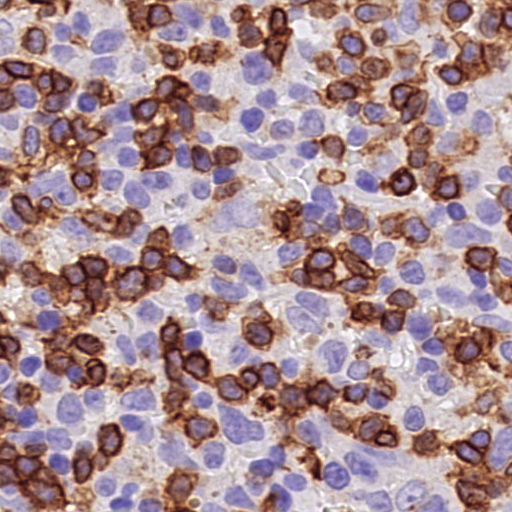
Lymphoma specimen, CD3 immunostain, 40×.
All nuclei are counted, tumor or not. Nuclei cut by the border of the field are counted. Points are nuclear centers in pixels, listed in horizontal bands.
Positive:
(3, 2); (35, 40); (46, 9); (158, 15); (169, 59); (206, 52); (237, 14); (248, 33); (276, 45); (277, 18)
(322, 61); (351, 44); (371, 11); (378, 36); (458, 9); (470, 51); (488, 24); (507, 17); (2, 75); (4, 98)
(18, 68); (43, 81); (54, 102); (59, 81); (94, 88); (146, 109); (165, 88); (184, 115); (206, 103); (340, 90)
(359, 82); (373, 67); (400, 94); (414, 105); (450, 75); (58, 129); (81, 179); (83, 131); (85, 155); (152, 135)
(158, 155); (199, 158); (226, 155); (227, 189); (331, 176); (333, 146); (402, 183); (417, 158); (420, 133); (447, 186)
(23, 208); (44, 202); (97, 220); (126, 222); (159, 238); (280, 220); (294, 207); (506, 197); (509, 223); (30, 273)
(73, 274); (94, 266); (94, 289); (134, 280); (152, 259); (176, 267); (214, 306); (258, 313); (297, 276); (320, 259)
(321, 278); (353, 284); (356, 265); (361, 309); (392, 319); (402, 298); (480, 257); (1, 351); (9, 343); (57, 360)
(60, 341); (87, 343); (94, 370); (120, 377); (139, 376); (169, 331); (173, 363); (196, 364); (248, 379); (259, 333)
(269, 375); (363, 352); (466, 348); (27, 393); (109, 438); (174, 398); (200, 427); (228, 388); (293, 396); (321, 392)
(339, 421); (354, 392); (370, 427); (385, 438); (423, 441); (480, 438); (483, 401); (5, 473); (6, 453); (27, 465)
(44, 490); (81, 468); (99, 460); (180, 488); (467, 452); (471, 492); (508, 469)
CD3-positive cells: 117 (44% of all counted)